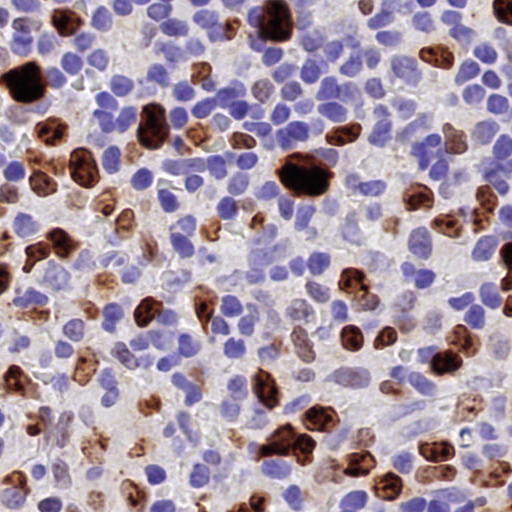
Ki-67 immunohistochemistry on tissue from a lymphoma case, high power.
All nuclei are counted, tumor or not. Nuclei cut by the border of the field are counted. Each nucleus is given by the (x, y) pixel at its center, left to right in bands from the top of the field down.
33% of the counted nuclei are positive (89 of 272).
Positive:
(3, 57) (27, 23) (65, 21) (231, 27) (275, 21) (365, 6) (437, 56) (503, 10) (16, 114) (25, 82)
(153, 126) (200, 71) (262, 89) (41, 183) (45, 161) (52, 131) (83, 167) (131, 153) (180, 145) (197, 134)
(241, 141) (304, 174) (327, 155) (343, 134) (453, 140) (4, 240) (8, 193) (36, 254) (62, 242) (75, 199)
(105, 201) (124, 224) (147, 246) (210, 229) (256, 221) (390, 223) (417, 197) (447, 224) (480, 218) (486, 197)
(3, 277) (34, 315) (88, 308) (105, 285) (147, 311) (203, 304) (299, 309) (318, 291) (351, 280) (366, 303)
(404, 301) (507, 266) (508, 306) (18, 382) (85, 365) (125, 356) (302, 345) (350, 377) (351, 338) (385, 337)
(404, 321) (445, 362) (463, 341) (33, 424) (47, 420) (63, 427) (94, 447) (148, 404) (265, 387) (276, 441)
(321, 417) (363, 438) (392, 387) (468, 407) (17, 478) (49, 504) (60, 471) (95, 500) (133, 494) (136, 449)
(240, 507) (258, 500) (303, 449) (329, 470) (359, 463) (387, 486) (435, 450) (435, 473) (491, 474)
Negative:
(2, 17) (21, 49) (22, 37) (26, 5) (44, 44) (71, 62) (84, 40) (98, 59) (101, 18) (121, 6)
(140, 1) (147, 32) (158, 11) (170, 51) (173, 26) (194, 46) (198, 1) (205, 17) (215, 33) (232, 4)
(253, 16) (255, 41) (272, 56) (302, 13) (312, 40) (334, 50) (371, 57) (380, 19) (388, 37) (423, 21)
(425, 3) (451, 17) (458, 3) (462, 36) (485, 53) (39, 107) (55, 77) (104, 120) (105, 100) (121, 85)
(125, 118) (158, 74) (177, 116) (183, 91) (203, 107) (208, 85) (221, 121) (225, 94) (238, 109) (256, 111)
(279, 113) (284, 71) (289, 90) (304, 106) (309, 72) (326, 89) (332, 111) (349, 94) (351, 66) (374, 88)
(405, 69) (407, 108) (467, 71) (473, 93) (491, 79) (497, 104) (6, 134) (14, 170) (96, 139) (112, 159)
(140, 178) (183, 165) (192, 182) (217, 165) (237, 183) (247, 159) (262, 132) (267, 191) (285, 139) (298, 129)
(351, 181) (372, 187) (379, 133) (410, 129) (421, 155) (432, 139) (439, 168) (446, 190) (461, 176) (483, 132)
(488, 166) (498, 183) (502, 147) (167, 200) (182, 245) (183, 225) (227, 207) (264, 236) (266, 254) (285, 207)
(304, 216) (331, 206) (351, 232) (373, 211) (420, 242) (484, 247) (506, 215) (28, 298) (55, 275) (83, 261)
(111, 316) (130, 275) (168, 317) (230, 306) (253, 310) (254, 276) (278, 273) (297, 266) (318, 263) (339, 310)
(375, 260) (407, 269) (423, 278) (461, 301) (475, 316) (490, 294) (18, 343) (46, 358) (59, 382) (63, 349)
(74, 329) (106, 378) (139, 341) (161, 337) (168, 361) (187, 345) (219, 325) (234, 348) (247, 325) (269, 353)
(270, 324) (302, 375) (323, 333) (399, 372) (426, 352) (432, 321) (498, 344) (1, 417) (1, 446) (86, 414)
(109, 398) (169, 429) (177, 445) (185, 423) (186, 387) (230, 409) (236, 385) (257, 419) (297, 403) (337, 436)
(404, 408) (419, 425) (422, 384) (485, 430) (497, 407) (13, 497) (37, 471) (94, 473) (153, 474) (162, 506)
(198, 476) (211, 456) (276, 468) (292, 497) (353, 500) (402, 461) (414, 504) (438, 506) (448, 495) (467, 507)
(470, 459) (493, 450) (509, 489)